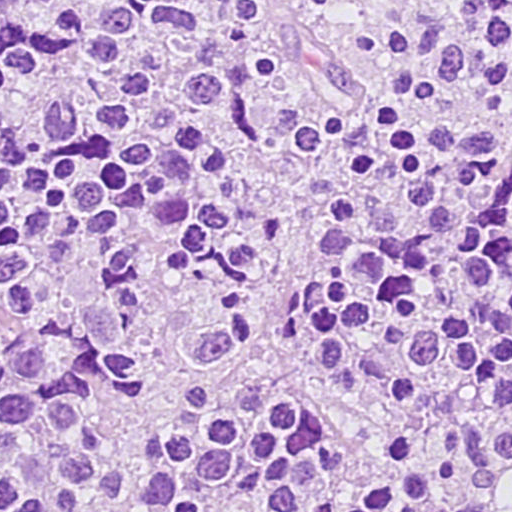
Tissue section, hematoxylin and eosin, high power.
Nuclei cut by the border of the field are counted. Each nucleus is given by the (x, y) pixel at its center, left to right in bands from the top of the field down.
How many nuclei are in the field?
The field holds 155 nuclei.
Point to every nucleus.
(10, 35) (20, 60) (48, 42) (68, 20) (103, 48) (118, 20) (173, 16) (207, 51) (236, 34) (245, 8)
(319, 1) (364, 42) (396, 41) (428, 34) (450, 62) (468, 7) (496, 31) (497, 3) (60, 120) (112, 115)
(135, 84) (163, 117) (201, 88) (236, 74) (240, 115) (264, 65) (288, 118) (332, 124) (339, 79) (386, 114)
(402, 82) (423, 89) (492, 101) (495, 73) (4, 175) (9, 147) (32, 146) (35, 178) (63, 168) (82, 147)
(113, 175) (136, 153) (154, 183) (174, 165) (187, 137) (213, 160) (307, 137) (361, 163) (401, 139) (410, 163)
(420, 191) (441, 137) (466, 176) (478, 143) (482, 165) (2, 212) (8, 235) (36, 221) (54, 196) (69, 225)
(88, 193) (101, 221) (103, 245) (130, 196) (170, 210) (193, 237) (204, 254) (212, 216) (241, 254) (270, 227)
(334, 242) (341, 208) (390, 246) (416, 239) (439, 216) (468, 239) (491, 217) (497, 248) (502, 192) (10, 265)
(20, 298) (116, 277) (119, 259) (127, 297) (177, 259) (228, 267) (229, 299) (292, 302) (312, 295) (323, 318)
(334, 271) (335, 291) (354, 314) (369, 265) (393, 287) (403, 306) (412, 259) (435, 269) (477, 269) (483, 311)
(28, 361) (54, 328) (88, 363) (117, 363) (212, 345) (240, 326) (289, 327) (330, 351) (347, 378) (373, 370)
(392, 333) (423, 347) (453, 327) (464, 355) (484, 370) (499, 320) (502, 349) (14, 408) (61, 414) (65, 385)
(88, 438) (127, 386) (153, 447) (196, 397) (221, 431) (248, 397) (263, 443) (281, 415) (304, 433) (401, 388)
(450, 440) (470, 435) (502, 391) (503, 445) (6, 494) (30, 505) (65, 500) (75, 469) (110, 483) (158, 490)
(178, 448) (186, 506) (213, 464) (249, 481) (276, 468) (282, 499) (301, 472) (323, 508) (328, 458) (377, 498)
(398, 448) (414, 485) (445, 468) (477, 457) (482, 478)